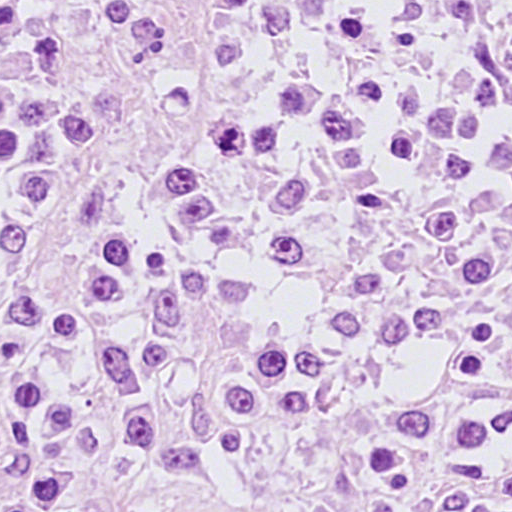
Tissue section, hematoxylin and eosin, high power.
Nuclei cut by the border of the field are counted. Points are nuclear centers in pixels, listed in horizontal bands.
The field holds 82 nuclei.
Nuclei:
(5, 14), (46, 46), (117, 11), (137, 57), (142, 29), (156, 46), (159, 32), (224, 53), (234, 2), (275, 18)
(350, 27), (404, 38), (408, 12), (461, 9), (488, 62), (33, 112), (76, 127), (109, 103), (179, 95), (291, 100)
(335, 125), (369, 90), (440, 124), (467, 126), (484, 92), (7, 141), (36, 188), (41, 148), (181, 180), (227, 137)
(264, 139), (351, 157), (400, 147), (457, 166), (11, 238), (91, 207), (115, 252), (196, 210), (219, 234), (285, 250)
(289, 193), (368, 200), (443, 222), (24, 311), (104, 287), (155, 259), (166, 308), (192, 281), (233, 289), (366, 283)
(426, 319), (475, 270), (9, 349), (64, 324), (116, 364), (153, 354), (271, 363), (307, 363), (345, 323), (394, 330)
(469, 365), (481, 331), (19, 430), (26, 394), (58, 416), (88, 438), (139, 431), (198, 415), (229, 442), (239, 399)
(292, 401), (412, 422), (471, 434), (501, 420), (18, 464), (46, 488), (178, 458), (381, 459), (398, 480), (453, 502)
(467, 470), (507, 486)